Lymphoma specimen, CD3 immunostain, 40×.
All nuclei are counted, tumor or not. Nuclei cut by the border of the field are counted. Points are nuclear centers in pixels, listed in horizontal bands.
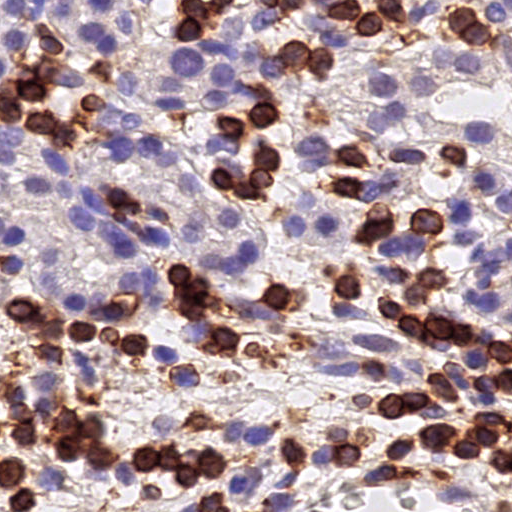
Positive:
(50, 44), (188, 30), (194, 7), (270, 2), (294, 54), (320, 61), (344, 9), (370, 24), (392, 9), (461, 18)
(476, 35), (9, 109), (30, 89), (40, 123), (92, 102), (102, 69), (230, 125), (263, 114), (316, 112), (62, 134)
(221, 177), (246, 191), (261, 179), (266, 158), (346, 186), (351, 156), (407, 155), (454, 153), (116, 196), (118, 216)
(375, 224), (425, 221), (20, 309), (113, 310), (127, 302), (178, 274), (276, 296), (347, 285), (388, 307), (416, 295)
(432, 279), (50, 352), (52, 330), (81, 331), (109, 335), (134, 343), (225, 337), (375, 369), (411, 326), (438, 326)
(438, 343), (462, 335), (486, 383), (501, 350), (506, 380), (16, 394), (21, 412), (23, 434), (43, 406), (64, 420)
(67, 446), (89, 428), (197, 420), (336, 433), (362, 400), (390, 405), (416, 400), (437, 435), (441, 386), (485, 435)
(493, 419), (11, 472), (21, 500), (101, 454), (145, 458), (150, 491), (168, 456), (186, 475), (210, 501), (211, 463)
(222, 509), (292, 451), (347, 454), (398, 449), (466, 449), (502, 460)
44% of the counted nuclei are positive (86 positive).